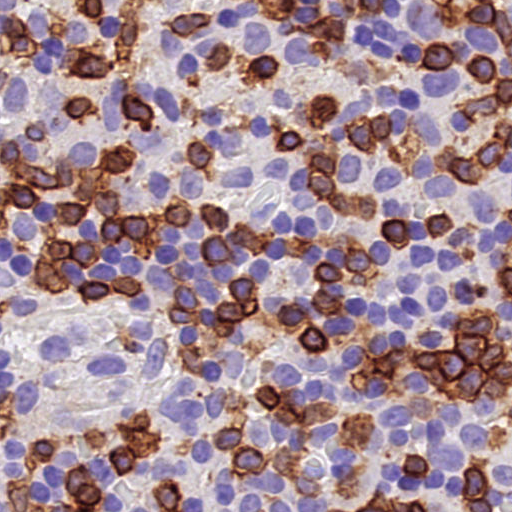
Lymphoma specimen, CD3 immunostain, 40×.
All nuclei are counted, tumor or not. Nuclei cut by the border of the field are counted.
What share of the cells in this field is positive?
About 36%, of roughly 280 counted.